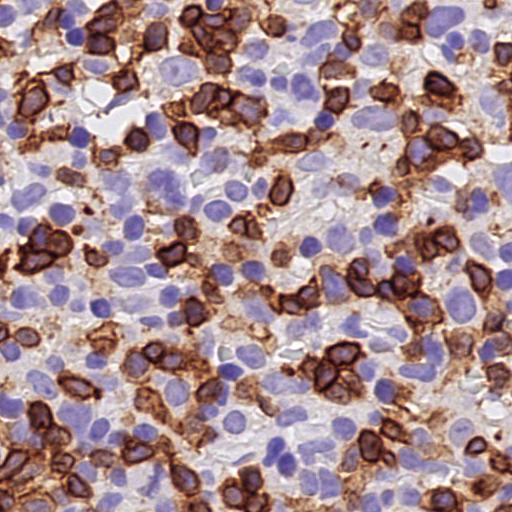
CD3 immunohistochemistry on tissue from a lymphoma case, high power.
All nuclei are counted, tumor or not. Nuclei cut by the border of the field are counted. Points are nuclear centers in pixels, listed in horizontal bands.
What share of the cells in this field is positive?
44% (103 positive).
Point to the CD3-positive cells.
(51, 18) (99, 44) (102, 24) (106, 9) (155, 36) (190, 16) (201, 37) (213, 19) (218, 62) (226, 38)
(239, 18) (273, 25) (351, 42) (368, 8) (409, 31) (414, 12) (489, 2) (503, 52) (34, 101) (65, 74)
(125, 80) (174, 108) (203, 97) (223, 96) (226, 116) (245, 107) (337, 69) (338, 99) (383, 91) (411, 121)
(438, 84) (505, 84) (70, 177) (107, 155) (137, 139) (186, 136) (281, 190) (291, 141) (315, 136) (402, 165)
(417, 149) (441, 137) (471, 147) (38, 236) (60, 242) (172, 253) (184, 227) (238, 224) (252, 228) (427, 248)
(447, 239) (35, 259) (95, 257) (194, 311) (211, 293) (279, 256) (290, 305) (306, 293) (359, 284) (360, 265)
(385, 290) (404, 285) (477, 276) (3, 331) (26, 336) (103, 331) (136, 364) (153, 350) (171, 360) (325, 374)
(343, 352) (351, 380) (460, 344) (493, 320) (497, 374) (500, 342) (39, 415) (56, 436) (78, 387) (149, 402)
(208, 387) (266, 405) (338, 393) (369, 445) (390, 428) (476, 444) (7, 501) (12, 463) (28, 473) (36, 506)
(60, 495) (62, 461) (77, 485) (101, 457) (137, 452) (183, 478) (199, 507) (232, 495) (252, 481) (256, 503)
(389, 457) (443, 501) (499, 462)